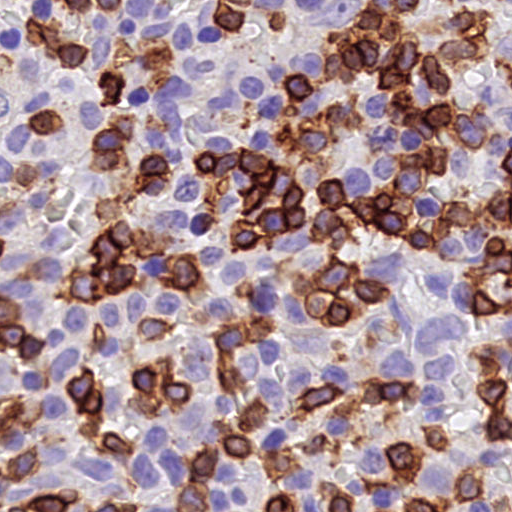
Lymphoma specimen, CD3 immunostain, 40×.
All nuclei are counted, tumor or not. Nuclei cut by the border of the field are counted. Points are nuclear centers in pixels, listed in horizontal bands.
CD3-positive cells: 95 (48% of all counted)
Positive:
(72, 53), (78, 3), (109, 3), (230, 19), (241, 2), (276, 20), (352, 58), (368, 50), (369, 20), (384, 4)
(388, 31), (406, 3), (406, 54), (457, 48), (42, 121), (111, 85), (124, 125), (297, 87), (332, 65), (337, 113)
(393, 78), (400, 100), (434, 74), (438, 114), (25, 174), (107, 140), (154, 165), (154, 186), (205, 160), (226, 163)
(254, 162), (266, 176), (313, 142), (409, 181), (424, 129), (436, 159), (467, 130), (507, 163), (106, 252), (120, 233)
(246, 238), (251, 198), (272, 220), (291, 196), (295, 217), (326, 221), (330, 192), (338, 235), (363, 208), (383, 201)
(390, 221), (419, 238), (440, 229), (458, 213), (494, 245), (497, 205), (7, 312), (82, 287), (119, 276), (183, 273)
(318, 303), (335, 275), (338, 314), (364, 292), (483, 305), (495, 264), (11, 334), (30, 346), (142, 380), (152, 326)
(228, 339), (257, 331), (79, 385), (91, 401), (116, 444), (176, 391), (237, 444), (252, 416), (317, 397), (391, 391)
(436, 439), (491, 390), (498, 426), (15, 509), (25, 463), (46, 504), (68, 495), (108, 509), (191, 498), (204, 463)
(275, 505), (339, 505), (399, 455), (419, 506), (469, 486)